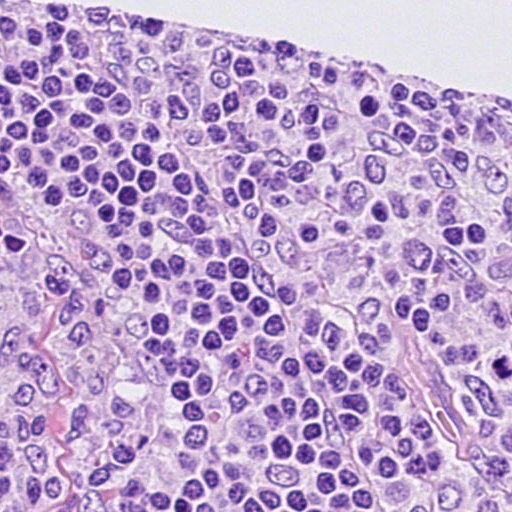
Tissue section, hematoxylin and eosin, high power.
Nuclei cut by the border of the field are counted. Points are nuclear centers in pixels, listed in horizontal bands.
The field holds 286 nuclei.
Nuclei:
(6, 24); (33, 36); (54, 30); (55, 52); (57, 10); (72, 36); (79, 49); (97, 14); (114, 24); (123, 55)
(153, 26); (172, 41); (203, 41); (221, 56); (285, 48); (4, 95); (11, 74); (28, 101); (29, 68); (42, 117)
(46, 65); (51, 85); (56, 105); (80, 119); (82, 82); (95, 104); (103, 87); (116, 71); (119, 103); (140, 84)
(146, 64); (149, 108); (176, 108); (185, 71); (191, 92); (211, 111); (220, 78); (230, 101); (243, 66); (249, 86)
(266, 107); (277, 89); (287, 119); (309, 113); (314, 68); (328, 121); (329, 75); (357, 78); (368, 105); (381, 121)
(399, 90); (423, 100); (451, 94); (453, 109); (502, 102); (3, 163); (4, 144); (17, 130); (24, 155); (37, 176)
(38, 135); (46, 154); (68, 136); (69, 162); (77, 187); (88, 152); (91, 173); (102, 131); (109, 181); (114, 148)
(125, 168); (126, 130); (141, 153); (145, 179); (149, 132); (167, 162); (181, 182); (192, 135); (200, 183); (216, 133)
(235, 160); (236, 130); (246, 188); (247, 146); (256, 166); (264, 179); (277, 157); (278, 180); (300, 170); (311, 132)
(315, 151); (374, 168); (384, 142); (403, 132); (417, 181); (426, 142); (440, 174); (448, 134); (460, 160); (462, 129)
(483, 163); (495, 181); (13, 242); (53, 194); (80, 220); (87, 247); (95, 197); (106, 212); (113, 229); (124, 250)
(125, 215); (127, 195); (143, 251); (145, 227); (148, 204); (175, 229); (178, 207); (195, 222); (199, 203); (203, 247)
(223, 246); (230, 196); (250, 209); (259, 248); (267, 224); (279, 200); (285, 249); (306, 192); (309, 233); (340, 225)
(354, 193); (373, 231); (379, 210); (397, 204); (417, 254); (423, 205); (445, 217); (447, 202); (453, 234); (471, 254)
(475, 232); (506, 205); (31, 303); (56, 285); (65, 314); (71, 272); (78, 302); (98, 306); (101, 261); (113, 293)
(121, 277); (140, 273); (150, 291); (159, 268); (175, 263); (179, 306); (184, 287); (201, 312); (203, 288); (216, 269)
(223, 304); (238, 267); (239, 291); (257, 305); (262, 279); (285, 294); (309, 287); (355, 281); (367, 309); (392, 276)
(402, 306); (417, 288); (420, 318); (440, 301); (455, 262); (475, 291); (497, 316); (500, 268); (10, 341); (30, 361)
(47, 380); (79, 333); (94, 383); (136, 324); (149, 369); (152, 345); (159, 323); (168, 346); (168, 364); (188, 366)
(190, 337); (203, 383); (211, 340); (227, 326); (232, 359); (270, 352); (273, 324); (290, 366); (312, 323); (313, 361)
(330, 334); (335, 377); (352, 361); (368, 342); (372, 373); (383, 332); (436, 337); (451, 354); (468, 352); (502, 366)
(3, 429); (22, 428); (23, 395); (37, 425); (71, 435); (77, 416); (113, 427); (120, 407); (165, 437); (180, 389)
(192, 411); (196, 436); (237, 400); (251, 430); (255, 384); (272, 411); (276, 384); (281, 447); (288, 405); (309, 409)
(311, 430); (332, 429); (349, 419); (353, 385); (354, 402); (390, 424); (394, 385); (404, 446); (420, 427); (467, 402)
(482, 394); (485, 427); (506, 441); (3, 485); (4, 453); (32, 488); (35, 457); (53, 487); (77, 478); (93, 502)
(98, 476); (121, 454); (130, 506); (132, 488); (160, 500); (182, 505); (186, 461); (192, 489); (203, 507); (210, 478)
(211, 455); (231, 470); (232, 448); (237, 492); (251, 505); (257, 451); (270, 499); (282, 474); (296, 499); (304, 453)
(313, 510); (326, 482); (329, 459); (338, 500); (347, 477); (361, 498); (365, 455); (386, 466); (397, 491); (415, 465)
(418, 508); (432, 461); (448, 496); (477, 460); (487, 505); (497, 465)